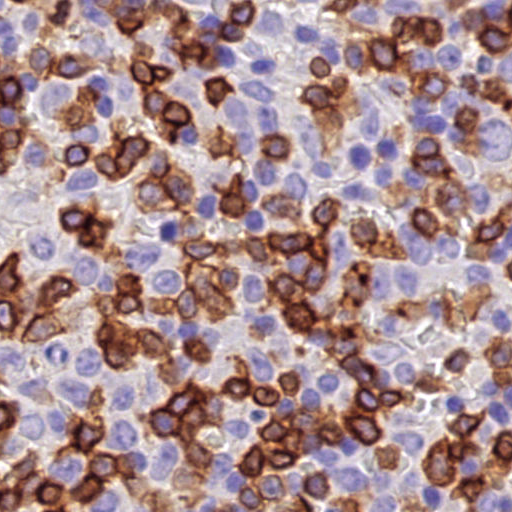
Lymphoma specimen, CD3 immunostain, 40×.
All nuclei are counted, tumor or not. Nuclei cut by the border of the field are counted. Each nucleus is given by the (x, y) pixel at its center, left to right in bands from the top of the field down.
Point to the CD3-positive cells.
(129, 25), (193, 51), (208, 38), (231, 31), (241, 14), (340, 4), (353, 55), (382, 52), (429, 29), (473, 18)
(493, 40), (10, 88), (68, 66), (74, 114), (86, 93), (142, 72), (153, 102), (160, 71), (176, 113), (216, 89)
(316, 95), (320, 66), (339, 84), (436, 85), (467, 118), (469, 84), (9, 137), (74, 154), (104, 163), (130, 153)
(158, 164), (177, 189), (274, 146), (428, 147), (430, 165), (74, 219), (85, 239), (96, 227), (150, 193), (199, 248)
(233, 206), (256, 249), (280, 205), (287, 242), (318, 249), (324, 212), (364, 230), (425, 220), (451, 199), (490, 231)
(6, 315), (8, 273), (54, 289), (105, 305), (127, 304), (129, 284), (161, 305), (186, 303), (210, 295), (228, 279)
(284, 284), (300, 316), (314, 277), (353, 284), (41, 327), (104, 332), (114, 355), (153, 344), (196, 349), (288, 381)
(318, 337), (343, 346), (357, 368), (457, 361), (501, 355), (5, 415), (86, 434), (164, 422), (181, 400), (193, 415)
(237, 385), (265, 396), (273, 431), (302, 420), (310, 443), (331, 432), (362, 427), (367, 400), (390, 397), (465, 423)
(504, 446), (8, 500), (23, 468), (31, 483), (50, 492), (86, 490), (102, 464), (196, 454), (248, 498), (252, 461)
(281, 458), (317, 484), (387, 456), (437, 465), (472, 487)
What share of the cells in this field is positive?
49% (105 positive).